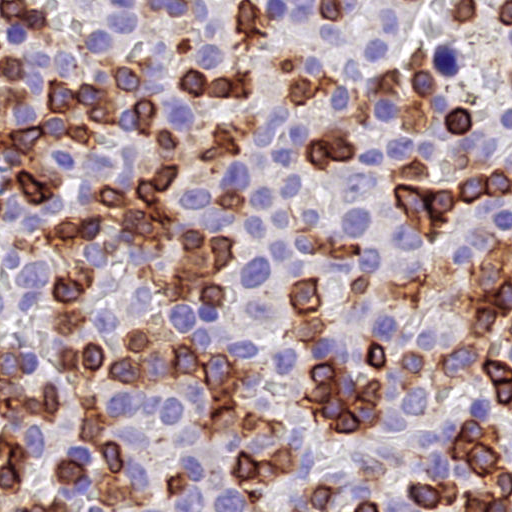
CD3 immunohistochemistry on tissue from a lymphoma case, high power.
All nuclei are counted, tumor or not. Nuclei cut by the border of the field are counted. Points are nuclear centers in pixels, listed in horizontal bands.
45% of the counted nuclei are positive (93 positive).
Positive:
(10, 8), (33, 19), (245, 18), (329, 9), (465, 9), (505, 12), (11, 69), (54, 126), (61, 96), (89, 94)
(98, 113), (125, 79), (144, 107), (192, 82), (219, 87), (300, 90), (388, 80), (416, 118), (422, 83), (457, 120)
(25, 138), (33, 187), (78, 133), (164, 138), (164, 176), (208, 153), (225, 140), (317, 152), (341, 151), (415, 170)
(471, 187), (496, 182), (66, 229), (91, 228), (111, 196), (139, 223), (146, 192), (191, 238), (221, 251), (229, 199)
(344, 250), (414, 207), (441, 201), (67, 290), (212, 293), (304, 295), (359, 285), (487, 277), (505, 295), (8, 364)
(68, 358), (69, 321), (92, 357), (124, 372), (137, 341), (155, 367), (185, 359), (216, 369), (309, 329), (320, 371)
(376, 356), (412, 362), (484, 321), (497, 370), (12, 391), (13, 419), (32, 406), (50, 397), (89, 429), (319, 392)
(331, 408), (345, 421), (365, 413), (370, 392), (471, 429), (503, 391), (6, 477), (16, 461), (37, 508), (68, 472)
(109, 489), (112, 458), (176, 483), (244, 466), (266, 469), (320, 497), (365, 507), (422, 495), (447, 492), (476, 505)
(481, 459), (498, 507), (505, 482)